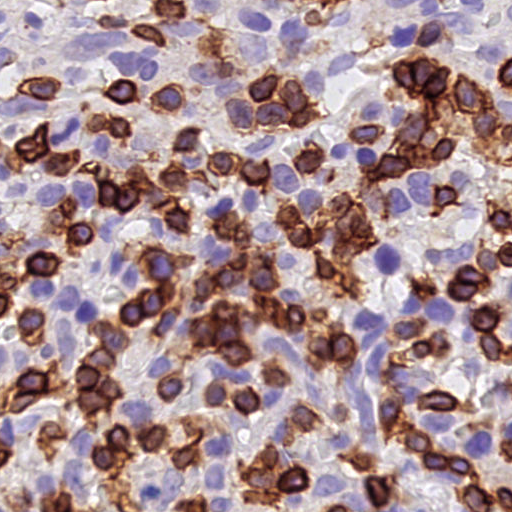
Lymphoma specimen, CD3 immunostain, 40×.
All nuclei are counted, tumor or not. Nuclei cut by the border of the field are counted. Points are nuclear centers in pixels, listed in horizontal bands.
Positive:
(148, 34) (169, 9) (312, 17) (428, 34) (43, 89) (97, 123) (119, 127) (120, 91) (169, 98) (225, 69)
(239, 112) (263, 87) (273, 113) (292, 95) (403, 74) (420, 71) (437, 82) (468, 97) (484, 124) (506, 74)
(33, 144) (62, 162) (173, 177) (186, 139) (222, 162) (255, 172) (308, 160) (365, 132) (388, 167) (412, 129)
(430, 136) (442, 149) (507, 131) (68, 206) (79, 234) (107, 192) (127, 198) (177, 218) (288, 215) (299, 236)
(341, 204) (348, 224) (446, 195) (499, 218) (505, 253) (2, 303) (6, 281) (42, 263) (131, 313) (151, 301)
(161, 266) (204, 286) (225, 278) (225, 312) (238, 263) (262, 279) (295, 314) (324, 267) (462, 290) (470, 275)
(484, 318) (486, 260) (30, 320) (33, 381) (86, 376) (101, 358) (114, 341) (166, 321) (203, 331) (225, 332)
(233, 351) (274, 376) (321, 347) (342, 346) (406, 329) (420, 348) (438, 343) (491, 346) (21, 400) (92, 402)
(109, 388) (118, 438) (153, 438) (169, 388) (215, 394) (247, 400) (303, 418) (389, 413) (415, 440) (438, 401)
(2, 456) (102, 457) (182, 457) (192, 505) (259, 478) (269, 457) (293, 479) (338, 508) (360, 461) (377, 490)
(435, 460) (459, 464) (475, 499) (505, 498) (507, 448)
52% of the counted nuclei are positive (105 positive).